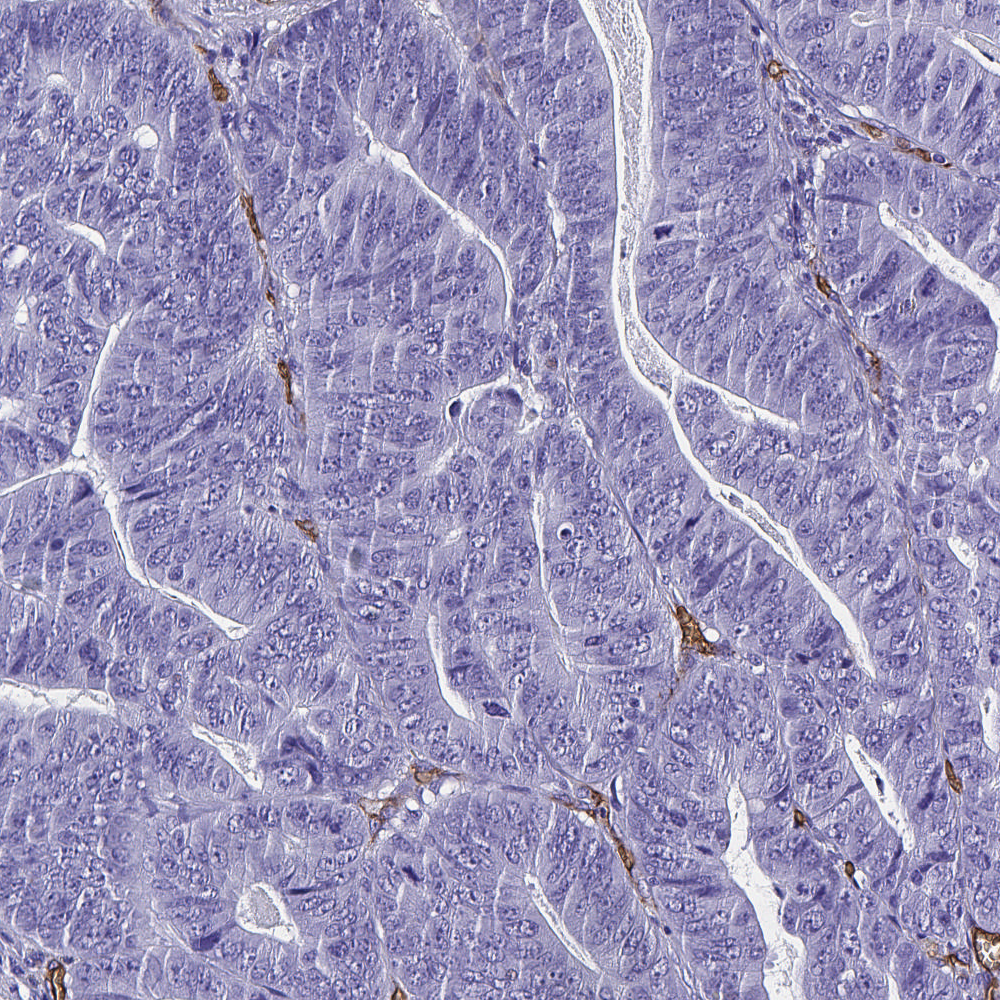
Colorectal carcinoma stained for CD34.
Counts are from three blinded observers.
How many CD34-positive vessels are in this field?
About 19 (median of the three counts; range 6 to 20).